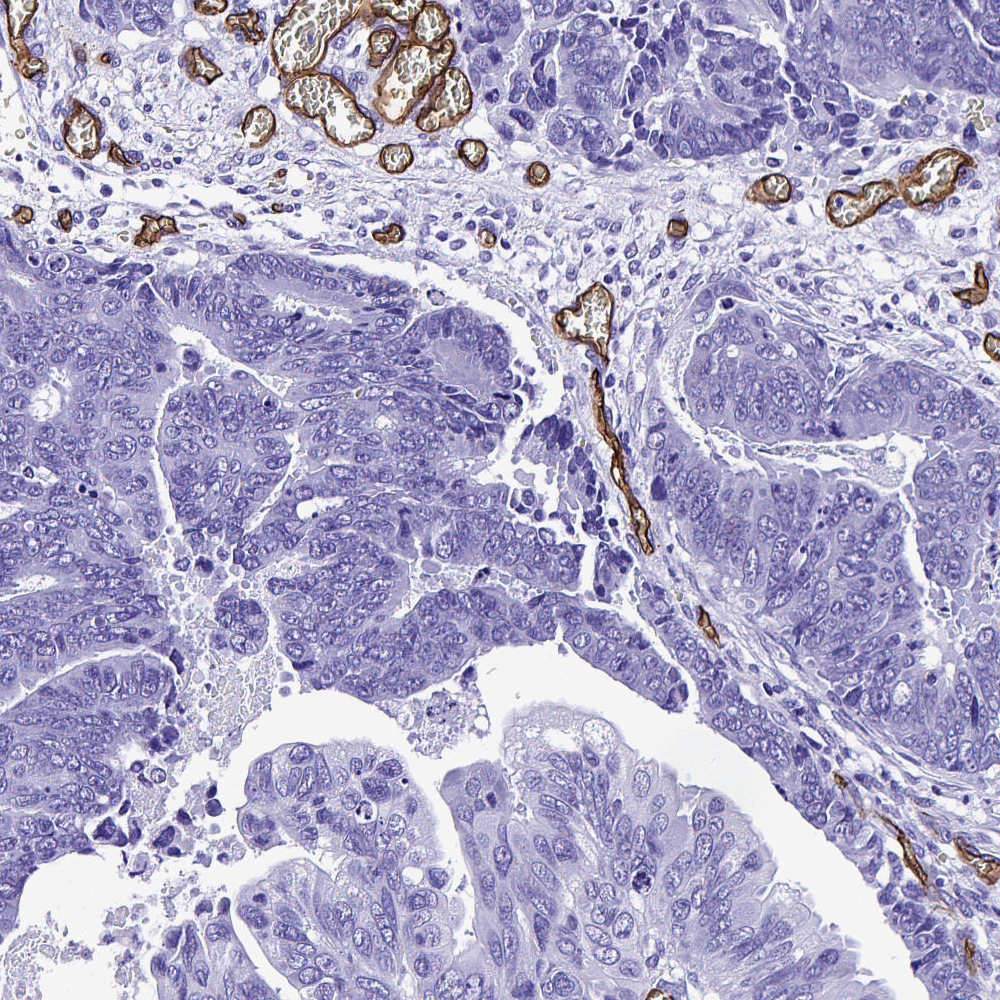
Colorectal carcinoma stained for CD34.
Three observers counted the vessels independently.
The field holds about 35 CD34-positive vessels, or roughly 140 per mm². The observers' counts ran from 34 to 38.